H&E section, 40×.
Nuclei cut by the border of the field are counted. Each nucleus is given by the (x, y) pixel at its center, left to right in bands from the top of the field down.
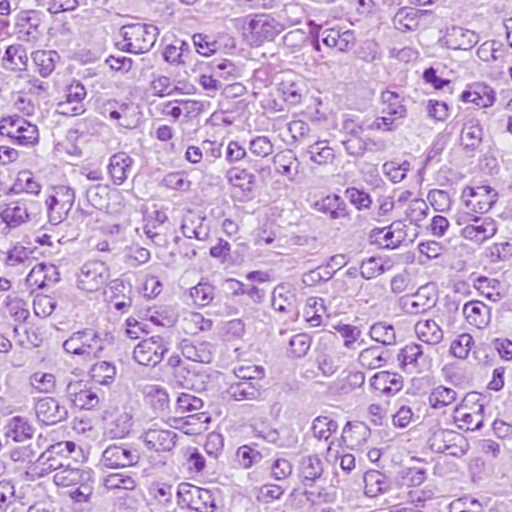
Nuclei:
(4, 7) (14, 57) (28, 23) (45, 60) (62, 5) (118, 63) (137, 38) (175, 53) (188, 1) (203, 43)
(260, 28) (313, 32) (330, 36) (346, 40) (365, 6) (407, 55) (409, 17) (422, 2) (457, 37) (489, 49)
(508, 29) (25, 105) (70, 108) (75, 91) (122, 112) (161, 86) (183, 110) (185, 87) (209, 82) (222, 116)
(223, 66) (233, 90) (289, 91) (390, 112) (434, 77) (437, 109) (478, 93) (509, 124) (7, 154) (18, 129)
(24, 183) (118, 166) (164, 133) (176, 180) (193, 154) (235, 150) (240, 178) (260, 145) (285, 162) (295, 130)
(320, 151) (355, 145) (395, 170) (471, 133) (14, 214) (15, 254) (44, 240) (59, 202) (103, 245) (105, 197)
(111, 229) (139, 254) (153, 223) (195, 224) (220, 248) (230, 226) (332, 205) (357, 197) (385, 204) (396, 234)
(405, 196) (417, 208) (430, 248) (438, 199) (439, 225) (479, 198) (480, 228) (500, 251) (4, 283) (19, 313)
(42, 276) (43, 305) (93, 275) (117, 294) (152, 286) (163, 314) (203, 291) (233, 286) (257, 292) (258, 276)
(284, 296) (314, 310) (326, 269) (351, 272) (375, 265) (400, 281) (420, 298) (477, 313) (488, 287) (4, 344)
(27, 336) (42, 380) (82, 341) (104, 372) (135, 327) (150, 350) (173, 361) (195, 380) (196, 350) (200, 320)
(232, 329) (249, 371) (299, 344) (348, 333) (356, 379) (374, 356) (382, 333) (387, 382) (409, 353) (428, 331)
(461, 345) (484, 353) (496, 378) (504, 347) (19, 428) (50, 411) (80, 425) (82, 394) (121, 425) (157, 397)
(159, 440) (186, 402) (190, 422) (213, 443) (244, 390) (323, 427) (355, 434) (376, 414) (401, 417) (441, 396)
(449, 442) (469, 411) (490, 447) (501, 429) (6, 493) (55, 458) (70, 477) (82, 493) (119, 456) (119, 481)
(161, 491) (194, 498) (196, 460) (247, 455) (269, 493) (281, 468) (312, 467) (333, 451) (347, 461) (374, 453)
(374, 482) (411, 476) (465, 505) (475, 468)
The field holds 164 nuclei.